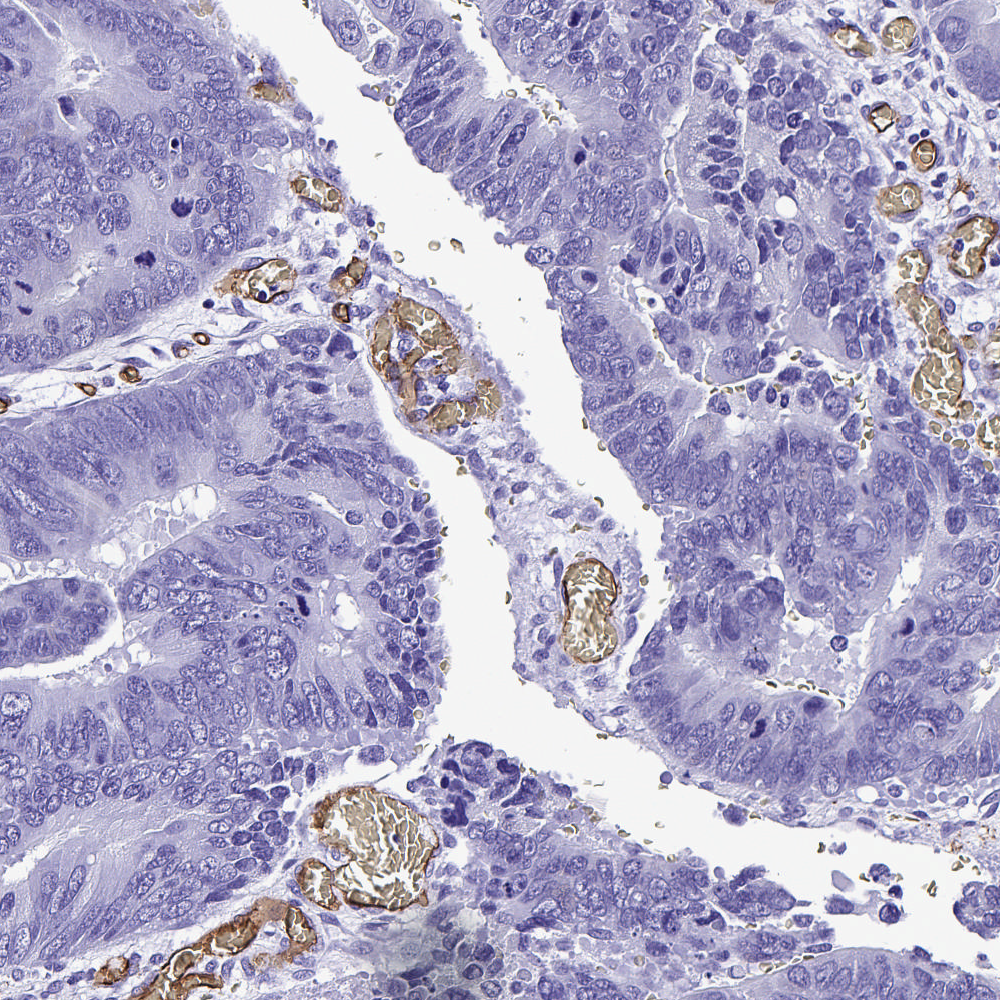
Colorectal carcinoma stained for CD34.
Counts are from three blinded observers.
The field holds about 27 CD34-positive vessels, or roughly 110 per mm². The observers' counts ran from 21 to 30.